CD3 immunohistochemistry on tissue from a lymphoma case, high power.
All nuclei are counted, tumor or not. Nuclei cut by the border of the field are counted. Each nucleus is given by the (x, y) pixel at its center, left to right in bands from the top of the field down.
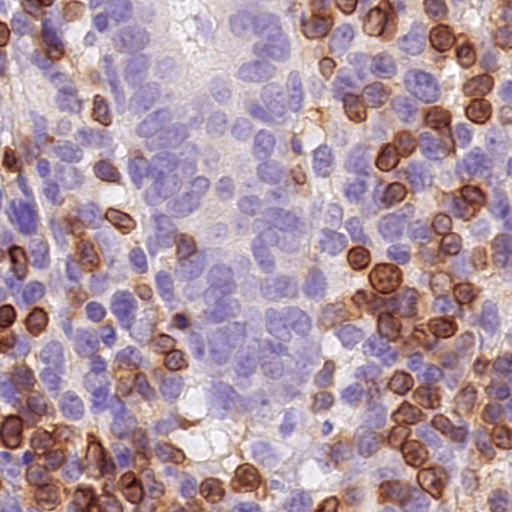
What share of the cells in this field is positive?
38% (86 positive).
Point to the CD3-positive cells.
(4, 33); (33, 7); (45, 1); (54, 51); (73, 9); (317, 25); (320, 4); (346, 5); (373, 22); (435, 8)
(441, 36); (465, 56); (504, 11); (504, 36); (101, 110); (325, 66); (353, 107); (437, 117); (479, 84); (479, 110)
(10, 159); (106, 171); (298, 174); (387, 158); (404, 142); (90, 253); (119, 219); (184, 245); (394, 193); (448, 213)
(451, 242); (472, 193); (501, 248); (6, 315); (18, 260); (76, 296); (144, 291); (180, 319); (335, 314); (358, 257)
(385, 277); (407, 301); (440, 282); (464, 291); (479, 258); (6, 340); (23, 376); (36, 321); (168, 351); (388, 326)
(400, 381); (423, 334); (442, 325); (449, 358); (466, 342); (481, 363); (501, 364); (11, 430); (28, 415); (37, 403)
(39, 437); (142, 441); (397, 435); (406, 414); (428, 394); (448, 427); (466, 400); (482, 443); (492, 413); (498, 389)
(502, 435); (37, 474); (48, 496); (54, 458); (84, 496); (94, 459); (109, 503); (131, 486); (150, 483); (171, 453)
(212, 488); (245, 477); (327, 505); (395, 492); (415, 452); (432, 480)